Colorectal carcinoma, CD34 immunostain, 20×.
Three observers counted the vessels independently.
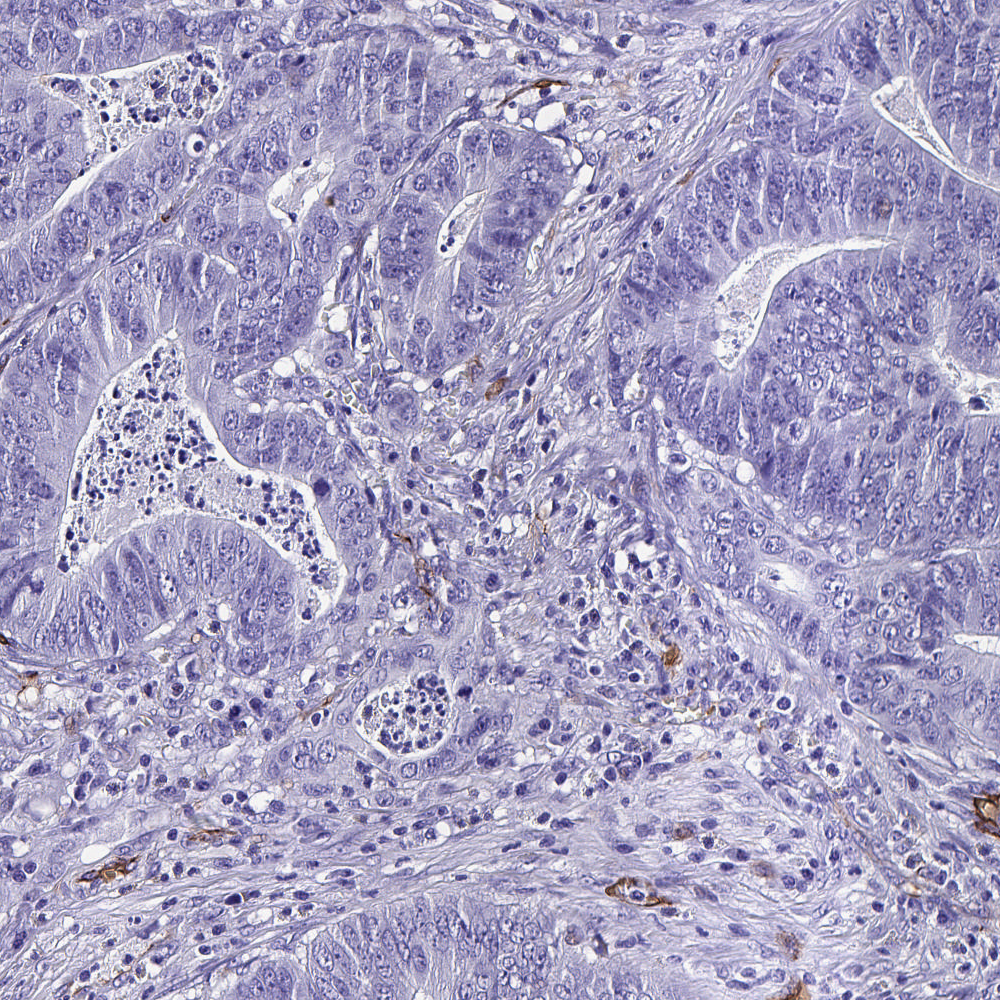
The field holds about 7 CD34-positive vessels, or roughly 30 per mm². The observers' counts ran from 1 to 11.